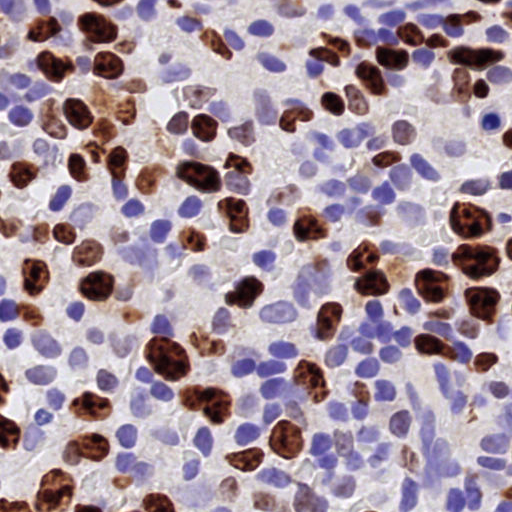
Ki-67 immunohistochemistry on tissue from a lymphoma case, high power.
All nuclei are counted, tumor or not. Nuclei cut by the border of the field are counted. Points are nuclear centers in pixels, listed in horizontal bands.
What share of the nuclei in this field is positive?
42% (101 positive).
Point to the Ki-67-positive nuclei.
(9, 48), (43, 29), (97, 28), (107, 2), (124, 46), (173, 3), (192, 14), (215, 43), (325, 55), (336, 44)
(361, 42), (391, 58), (410, 34), (437, 40), (462, 18), (474, 56), (489, 1), (507, 17), (51, 119), (53, 65)
(77, 113), (107, 65), (126, 110), (135, 85), (178, 123), (197, 94), (204, 127), (293, 117), (332, 102), (356, 100)
(370, 78), (460, 85), (480, 89), (22, 174), (77, 167), (94, 150), (105, 129), (117, 163), (149, 178), (199, 176)
(237, 182), (238, 164), (242, 133), (386, 159), (403, 132), (10, 226), (40, 232), (63, 232), (87, 251), (192, 239)
(235, 213), (283, 195), (309, 224), (369, 214), (469, 220), (509, 248), (30, 313), (34, 276), (97, 285), (123, 292)
(132, 315), (245, 292), (362, 257), (372, 283), (398, 268), (432, 285), (441, 313), (476, 260), (482, 302), (121, 344)
(166, 358), (206, 344), (311, 379), (433, 346), (466, 326), (483, 361), (3, 389), (8, 433), (90, 406), (91, 445)
(192, 397), (216, 404), (286, 439), (295, 413), (342, 441), (360, 390), (399, 423), (498, 389), (13, 506), (54, 491)
(70, 453), (87, 508), (121, 481), (157, 502), (228, 488), (245, 458), (263, 500), (308, 499), (344, 486), (409, 458)
(508, 492)